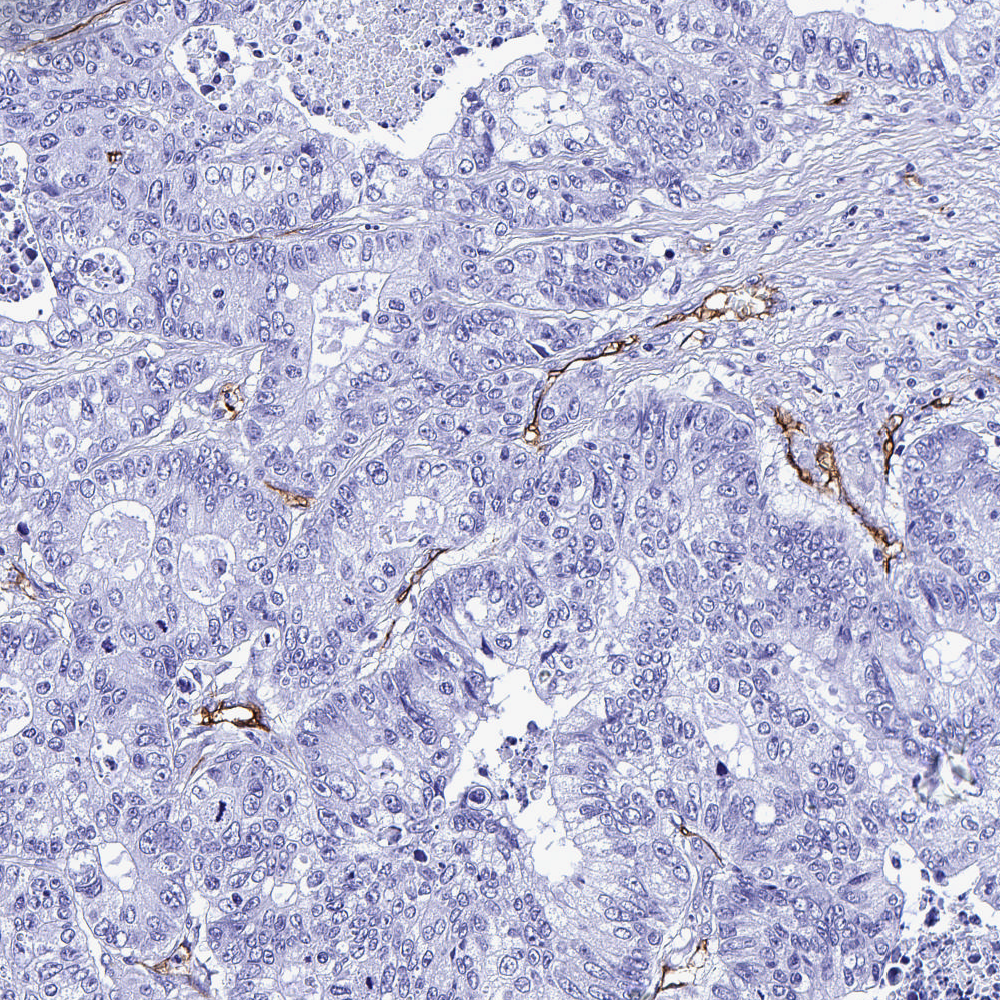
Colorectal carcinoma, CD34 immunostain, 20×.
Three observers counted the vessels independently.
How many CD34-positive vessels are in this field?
About 19 (median of the three counts; range 15 to 23).
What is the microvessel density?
About 80 per mm².